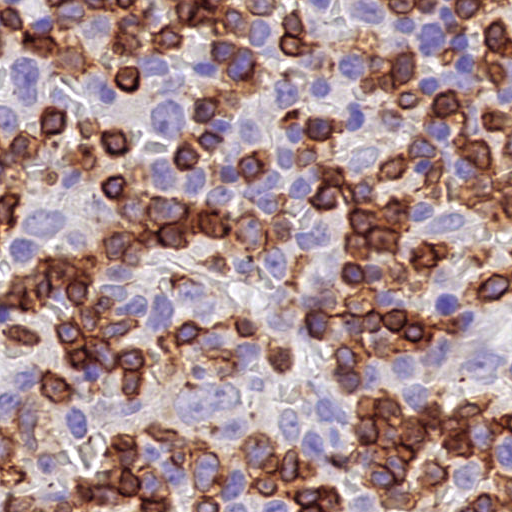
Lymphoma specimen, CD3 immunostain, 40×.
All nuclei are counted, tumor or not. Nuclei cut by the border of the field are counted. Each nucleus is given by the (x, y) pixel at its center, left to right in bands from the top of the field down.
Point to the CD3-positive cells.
(10, 17) (43, 44) (69, 10) (70, 60) (94, 2) (124, 3) (127, 42) (128, 21) (166, 39) (186, 9)
(212, 3) (222, 50) (231, 16) (261, 5) (291, 45) (293, 24) (374, 63) (400, 4) (425, 4) (447, 56)
(466, 6) (494, 35) (53, 121) (85, 127) (127, 78) (204, 109) (241, 64) (367, 86) (386, 84) (403, 67)
(406, 99) (445, 103) (495, 72) (495, 119) (20, 143) (88, 160) (115, 142) (115, 185) (185, 157) (208, 139)
(229, 174) (251, 166) (307, 157) (320, 128) (393, 168) (422, 149) (434, 174) (474, 150) (476, 188) (508, 144)
(7, 208) (118, 243) (134, 209) (165, 209) (170, 235) (212, 224) (250, 230) (282, 229) (324, 198) (357, 246)
(359, 221) (362, 192) (384, 238) (391, 211) (507, 199) (2, 313) (44, 289) (76, 291) (88, 318) (103, 304)
(352, 273) (358, 307) (372, 272) (394, 319) (396, 273) (423, 256) (493, 287) (23, 335) (66, 332) (77, 356)
(101, 351) (116, 328) (130, 382) (131, 359) (188, 333) (197, 372) (244, 325) (280, 358) (317, 322) (345, 356)
(348, 380) (352, 322) (372, 322) (413, 331) (5, 447) (28, 428) (54, 386) (122, 441) (366, 406) (366, 431)
(385, 432) (387, 407) (413, 431) (458, 445) (468, 410) (506, 420) (10, 474) (19, 504) (63, 507) (82, 494)
(126, 458) (128, 483) (154, 504) (179, 456) (205, 470) (206, 507) (257, 453) (265, 485) (271, 463) (290, 466)
(307, 495) (312, 508) (330, 501) (380, 478) (397, 468) (405, 452) (433, 473) (482, 504)
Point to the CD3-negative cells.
(10, 1) (41, 25) (97, 26) (258, 32) (321, 3) (366, 11) (404, 24) (431, 38) (448, 18) (459, 41)
(464, 62) (7, 118) (24, 71) (26, 94) (59, 96) (107, 93) (153, 66) (168, 118) (204, 68) (218, 126)
(286, 93) (320, 87) (351, 65) (354, 121) (392, 119) (427, 85) (504, 94) (72, 178) (161, 173) (194, 181)
(249, 130) (261, 184) (284, 158) (294, 131) (299, 187) (363, 159) (421, 165) (437, 130) (463, 169) (22, 249)
(44, 222) (219, 195) (268, 204) (319, 232) (420, 211) (446, 222) (113, 291) (118, 272) (132, 307) (159, 313)
(191, 290) (241, 264) (275, 262) (384, 297) (446, 303) (464, 318) (28, 376) (92, 372) (247, 354) (257, 383)
(371, 378) (402, 367) (435, 354) (484, 365) (9, 401) (76, 423) (194, 404) (224, 394) (232, 429) (290, 423)
(312, 444) (330, 411) (334, 435) (415, 396) (480, 435) (45, 463) (59, 494) (63, 458) (86, 454) (149, 453)
(149, 483) (173, 474) (233, 485) (236, 507) (276, 506) (362, 503) (466, 474) (504, 451)
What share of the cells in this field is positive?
59%: 128 of 216.